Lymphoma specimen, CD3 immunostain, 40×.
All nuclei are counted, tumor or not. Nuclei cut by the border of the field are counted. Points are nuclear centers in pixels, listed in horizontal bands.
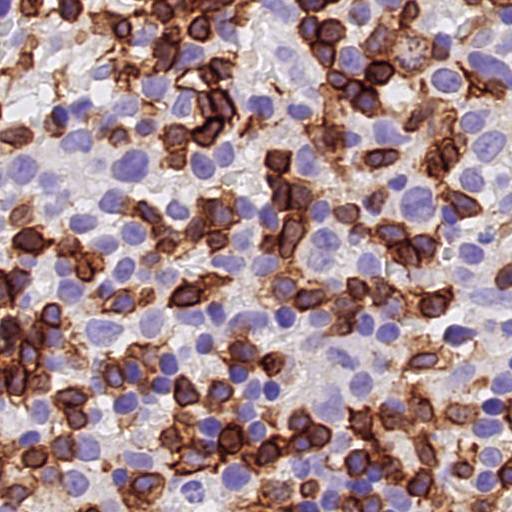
45% of the counted nuclei are positive (97 of 214).
Positive:
(28, 7), (69, 8), (121, 28), (162, 10), (164, 54), (199, 29), (211, 4), (307, 28), (312, 3), (322, 53)
(330, 30), (376, 38), (409, 13), (411, 51), (473, 1), (502, 1), (203, 103), (221, 66), (222, 102), (336, 79)
(352, 89), (367, 100), (379, 71), (422, 112), (16, 136), (118, 136), (175, 137), (175, 161), (207, 131), (278, 159)
(381, 156), (449, 155), (20, 214), (28, 239), (68, 245), (147, 212), (166, 245), (195, 228), (216, 238), (218, 212)
(279, 192), (290, 236), (300, 196), (346, 211), (374, 202), (392, 233), (407, 254), (425, 244), (462, 202), (2, 292)
(19, 279), (50, 314), (84, 270), (186, 294), (283, 288), (309, 296), (345, 303), (356, 287), (433, 305), (504, 277)
(9, 332), (18, 382), (28, 355), (113, 375), (242, 350), (271, 363), (340, 325), (423, 360), (62, 447), (70, 395)
(74, 417), (170, 438), (184, 391), (220, 390), (231, 438), (298, 420), (299, 443), (318, 435), (361, 423), (388, 416)
(419, 408), (460, 413), (6, 507), (16, 493), (33, 457), (145, 481), (266, 454), (278, 490), (308, 489), (350, 504)
(356, 461), (372, 503), (419, 483), (423, 449), (463, 468), (480, 506), (505, 475)
Negative:
(4, 6), (5, 26), (17, 35), (144, 34), (189, 56), (224, 29), (281, 9), (282, 52), (350, 60), (359, 13)
(387, 3), (440, 45), (463, 28), (481, 37), (505, 14), (60, 114), (79, 106), (103, 70), (126, 104), (146, 126)
(154, 87), (183, 103), (259, 105), (300, 111), (446, 79), (470, 121), (490, 66), (22, 169), (77, 140), (130, 165)
(202, 165), (223, 154), (304, 160), (350, 138), (386, 132), (397, 181), (471, 179), (488, 144), (82, 222), (106, 244)
(111, 201), (133, 232), (177, 210), (241, 238), (245, 207), (268, 217), (319, 210), (324, 238), (416, 205), (447, 214)
(470, 252), (485, 237), (506, 204), (24, 302), (28, 261), (62, 268), (68, 290), (106, 288), (123, 269), (123, 303)
(150, 258), (168, 277), (189, 316), (216, 312), (228, 263), (249, 318), (265, 263), (285, 316), (318, 316), (367, 265)
(390, 308), (53, 338), (55, 362), (104, 331), (131, 371), (150, 321), (167, 363), (204, 342), (237, 373), (339, 357)
(360, 383), (365, 324), (388, 331), (457, 335), (462, 373), (502, 382), (507, 326), (29, 437), (39, 411), (87, 446)
(94, 414), (126, 402), (161, 384), (209, 425), (247, 411), (252, 389), (256, 431), (270, 390), (330, 407), (339, 442)
(486, 426), (492, 406), (49, 475), (73, 483), (120, 475), (138, 460), (191, 458), (192, 490), (235, 476), (299, 467)
(306, 506), (329, 500), (358, 485), (374, 474), (396, 497), (486, 480), (490, 455)